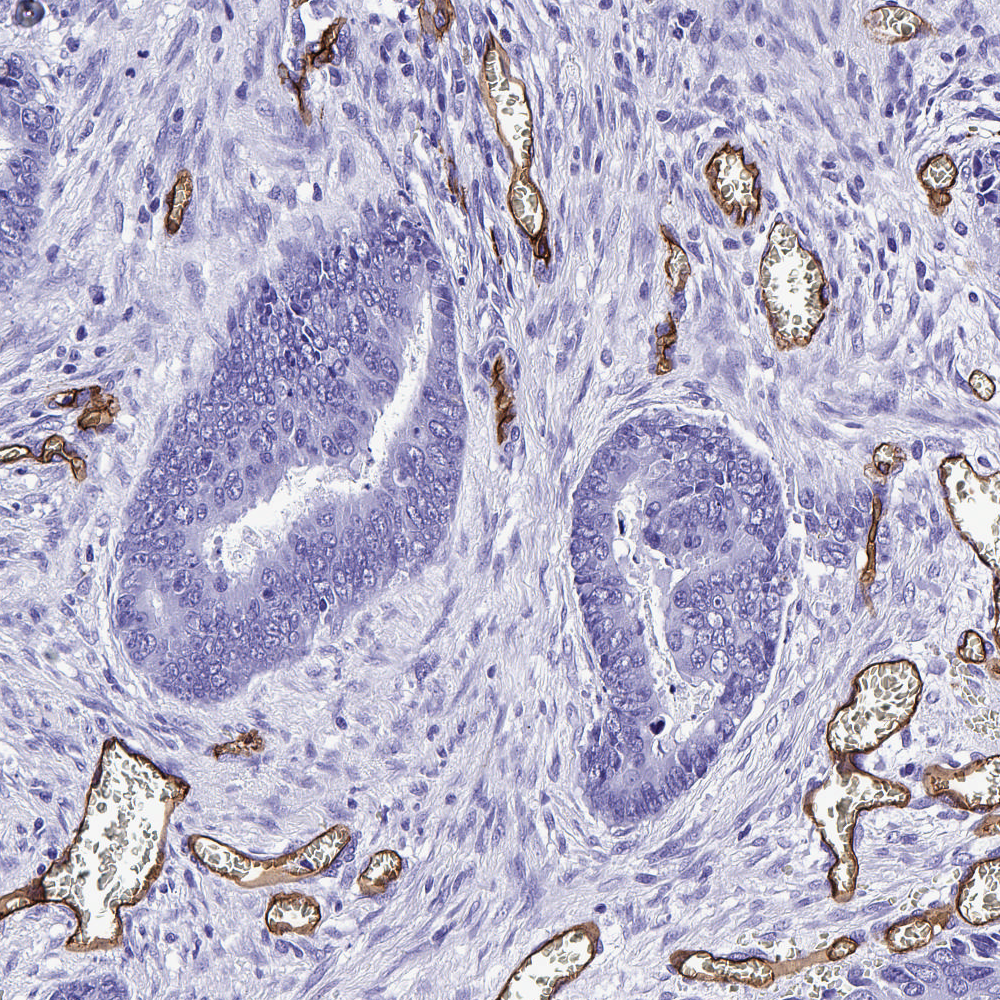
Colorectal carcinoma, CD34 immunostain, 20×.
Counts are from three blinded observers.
The field holds about 31 CD34-positive vessels, or roughly 120 per mm². The observers' counts ran from 27 to 35.